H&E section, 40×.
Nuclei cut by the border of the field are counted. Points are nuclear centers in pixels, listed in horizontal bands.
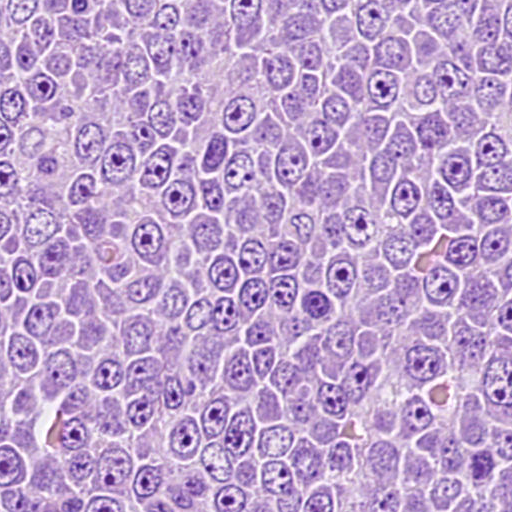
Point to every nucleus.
(3, 55); (20, 8); (25, 58); (42, 30); (55, 4); (79, 5); (139, 6); (159, 48); (166, 17); (190, 45)
(244, 10); (310, 55); (333, 3); (371, 19); (388, 52); (444, 18); (488, 24); (493, 60); (10, 104); (41, 87)
(59, 64); (65, 111); (135, 65); (138, 100); (161, 117); (190, 105); (238, 114); (279, 72); (291, 105); (309, 83)
(335, 109); (382, 87); (424, 90); (449, 78); (464, 119); (489, 91); (3, 134); (6, 178); (30, 141); (47, 164)
(82, 188); (89, 141); (117, 162); (142, 138); (155, 169); (215, 151); (238, 170); (289, 164); (320, 136); (383, 166)
(398, 144); (429, 132); (455, 169); (490, 149); (497, 176); (3, 224); (10, 243); (40, 227); (93, 223); (147, 239)
(177, 196); (206, 236); (213, 196); (246, 218); (273, 206); (303, 225); (333, 228); (358, 224); (398, 249); (404, 197)
(422, 229); (440, 200); (440, 245); (462, 249); (492, 208); (494, 244); (4, 286); (23, 274); (38, 319); (51, 257)
(108, 298); (143, 289); (173, 303); (199, 313); (223, 273); (224, 314); (252, 256); (253, 293); (283, 289); (285, 256)
(315, 304); (340, 277); (390, 310); (422, 262); (439, 283); (477, 294); (505, 316); (509, 272); (21, 351); (60, 368)
(108, 373); (137, 335); (144, 369); (200, 361); (239, 372); (258, 333); (262, 360); (284, 375); (295, 326); (308, 356)
(339, 338); (356, 381); (421, 362); (462, 337); (477, 345); (499, 381); (19, 400); (55, 431); (73, 433); (74, 399)
(113, 421); (139, 410); (172, 393); (184, 436); (214, 417); (239, 431); (267, 406); (276, 440); (298, 408); (325, 430)
(332, 397); (384, 420); (417, 414); (438, 393); (473, 433); (505, 444); (7, 465); (13, 501); (71, 505); (81, 465)
(102, 504); (113, 466); (146, 480); (160, 507); (182, 499); (193, 485); (216, 461); (230, 499); (244, 472); (276, 477)
(290, 501); (305, 457); (319, 503); (341, 456); (382, 457); (390, 501); (448, 487); (451, 453); (481, 464)
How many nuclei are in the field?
The field holds 159 nuclei.